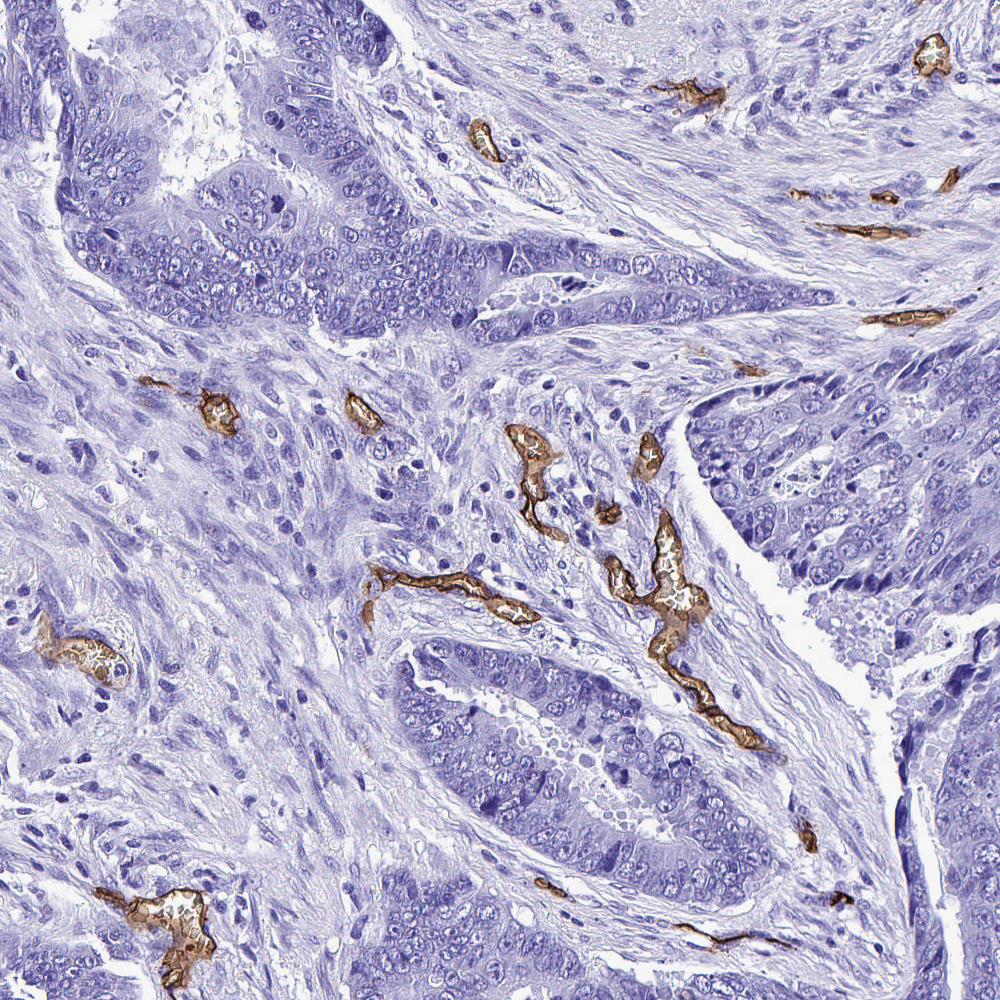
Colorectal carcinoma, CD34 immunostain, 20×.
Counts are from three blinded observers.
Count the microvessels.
About 22 (median of the three counts; range 15 to 25).